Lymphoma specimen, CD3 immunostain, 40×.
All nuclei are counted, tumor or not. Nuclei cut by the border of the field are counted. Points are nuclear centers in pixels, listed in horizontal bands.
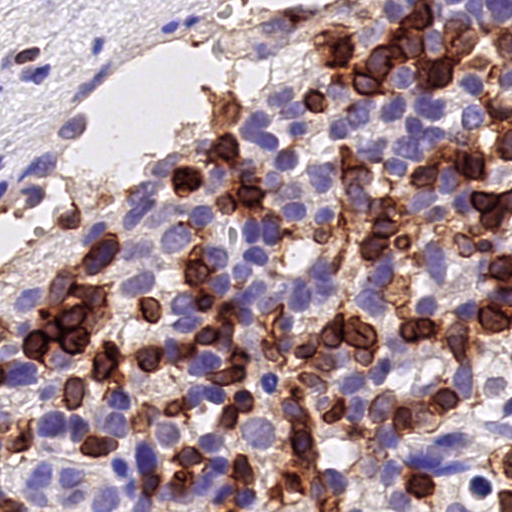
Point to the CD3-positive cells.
(26, 55) (337, 50) (382, 58) (412, 43) (419, 17) (458, 38) (505, 45) (226, 109) (314, 101) (366, 83)
(439, 73) (186, 179) (227, 147) (424, 175) (473, 165) (506, 145) (69, 219) (225, 204) (250, 195) (373, 248)
(381, 206) (384, 227) (403, 242) (464, 244) (481, 199) (484, 245) (497, 211) (59, 287) (70, 316) (91, 295)
(100, 256) (149, 309) (195, 271) (204, 301) (494, 318) (500, 268) (501, 295) (35, 344) (74, 341) (103, 364)
(148, 356) (187, 351) (206, 335) (226, 334) (228, 375) (307, 348) (310, 378) (324, 361) (332, 330) (360, 333)
(418, 329) (456, 346) (19, 441) (73, 392) (98, 446) (234, 409) (291, 406) (301, 441) (335, 410) (403, 420)
(445, 398) (10, 505) (151, 484) (189, 457) (243, 469) (292, 482) (421, 485) (505, 499) (507, 464)
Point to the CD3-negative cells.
(97, 44) (170, 26) (392, 11) (434, 40) (475, 10) (499, 9) (39, 74) (72, 126) (89, 85) (259, 120)
(283, 95) (291, 110) (359, 111) (393, 109) (403, 77) (429, 106) (471, 84) (472, 116) (506, 80) (3, 187)
(44, 163) (165, 164) (273, 182) (287, 159) (298, 128) (319, 175) (337, 129) (373, 150) (395, 166) (408, 142)
(431, 137) (448, 180) (33, 195) (94, 232) (138, 212) (139, 192) (175, 238) (201, 216) (217, 255) (250, 229)
(255, 255) (269, 232) (293, 210) (324, 215) (357, 193) (420, 200) (435, 213) (28, 298) (139, 283) (182, 302)
(219, 283) (241, 272) (246, 316) (252, 293) (299, 296) (321, 277) (370, 302) (382, 274) (426, 304) (434, 261)
(467, 311) (7, 350) (22, 373) (171, 349) (187, 323) (204, 362) (269, 382) (351, 382) (380, 371) (464, 379)
(47, 392) (51, 422) (77, 426) (116, 425) (119, 400) (167, 433) (195, 394) (210, 441) (214, 394) (258, 431)
(355, 409) (381, 406) (387, 436) (451, 439) (493, 386) (507, 407) (39, 476) (71, 477) (75, 496) (106, 499)
(118, 467) (145, 458) (218, 464) (222, 494) (244, 498) (336, 480) (391, 472) (398, 501) (423, 460) (455, 507)
(480, 486)
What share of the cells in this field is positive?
41%: 69 of 170.